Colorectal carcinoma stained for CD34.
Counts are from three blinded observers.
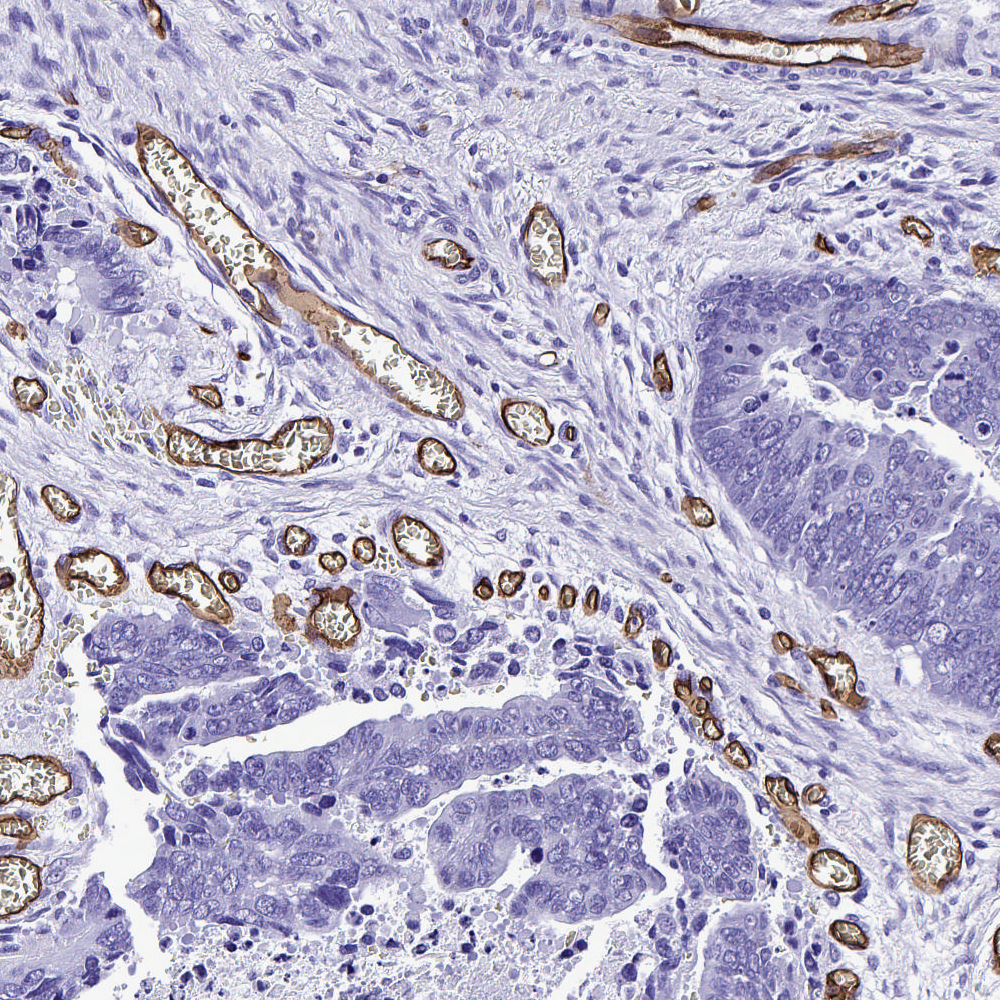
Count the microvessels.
About 58 (median of the three counts; range 58 to 66).